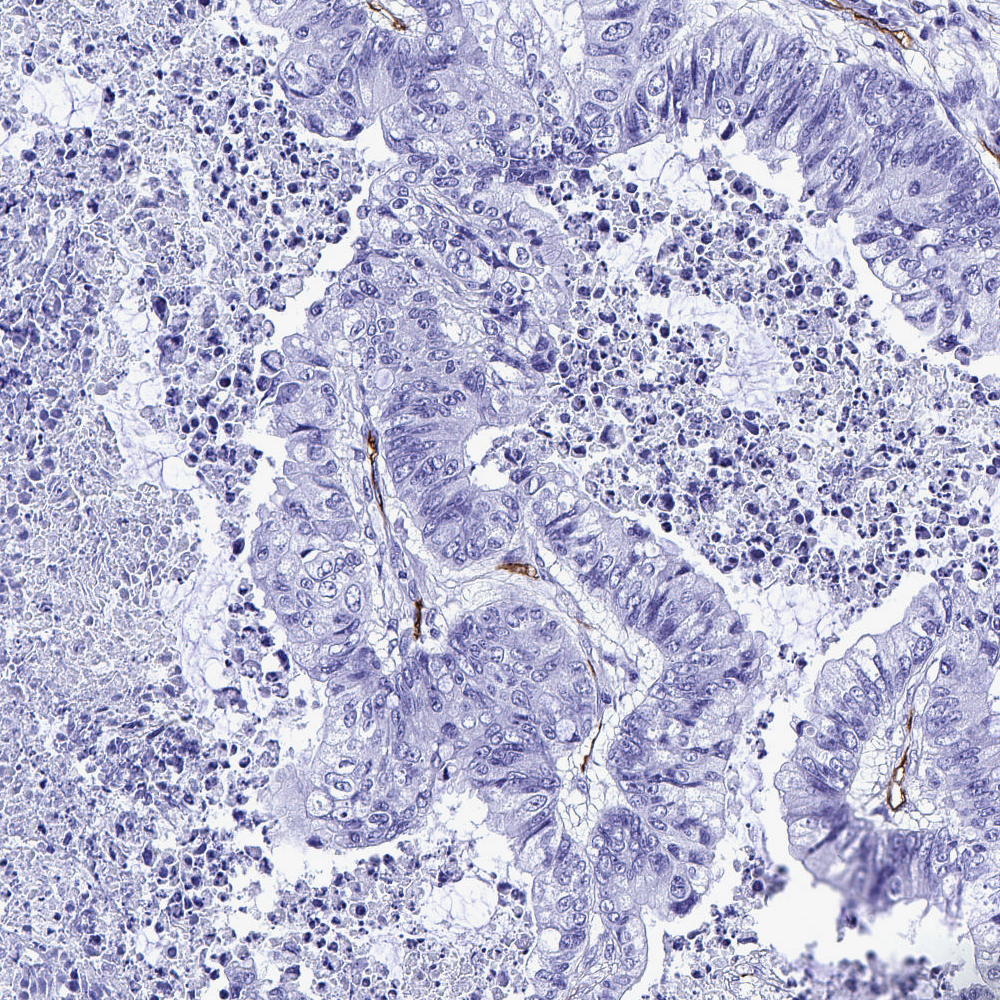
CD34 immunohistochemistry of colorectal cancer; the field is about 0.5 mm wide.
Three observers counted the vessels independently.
Vessel count, median: 8
Range across observers: 5 to 9
Microvessel density: about 30 per mm²